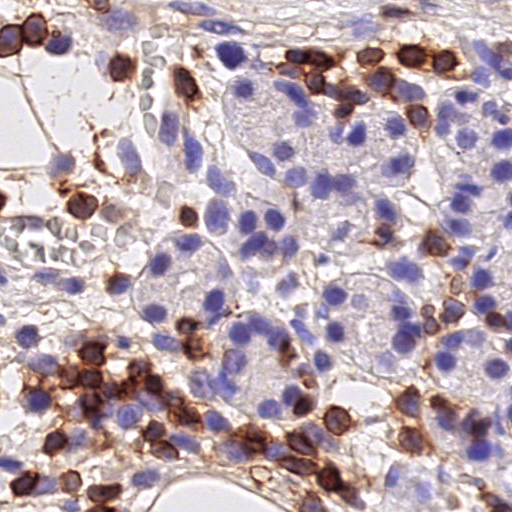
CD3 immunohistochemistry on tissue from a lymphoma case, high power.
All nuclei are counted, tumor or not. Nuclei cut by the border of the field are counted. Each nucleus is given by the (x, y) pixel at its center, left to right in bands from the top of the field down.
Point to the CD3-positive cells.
(10, 39), (34, 28), (98, 5), (294, 56), (318, 58), (369, 56), (396, 11), (411, 55), (444, 61), (120, 67)
(183, 82), (289, 70), (315, 81), (332, 91), (343, 110), (356, 95), (380, 81), (418, 116), (82, 204), (187, 216)
(383, 234), (435, 244), (118, 283), (427, 310), (451, 309), (455, 284), (68, 376), (91, 378), (93, 353), (138, 369)
(153, 382), (186, 325), (196, 346), (431, 326), (495, 320), (56, 441), (89, 404), (114, 389), (153, 430), (181, 411)
(252, 435), (300, 443), (303, 405), (337, 419), (409, 402), (411, 439), (446, 418), (479, 426), (25, 482), (70, 481)
(100, 509), (102, 492), (164, 450), (298, 464), (312, 504), (329, 478), (351, 495), (490, 498)
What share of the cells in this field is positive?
33% (58 positive).